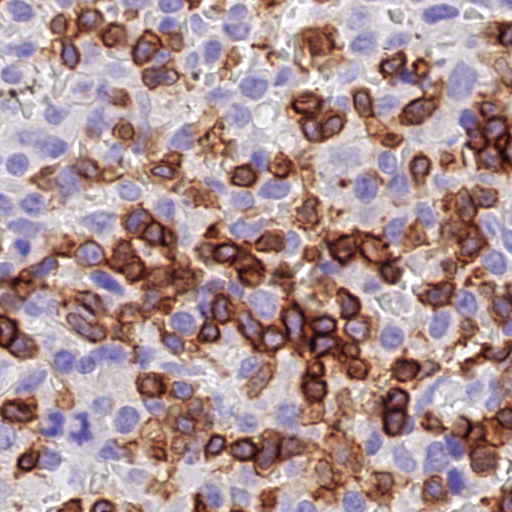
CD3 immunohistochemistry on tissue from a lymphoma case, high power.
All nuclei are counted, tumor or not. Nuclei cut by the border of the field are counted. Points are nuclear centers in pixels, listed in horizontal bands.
53% of the counted nuclei are positive (115 positive).
Positive:
(58, 23); (69, 55); (90, 20); (113, 33); (145, 47); (176, 41); (315, 40); (506, 34); (120, 98); (158, 77)
(204, 122); (306, 103); (330, 125); (362, 103); (375, 126); (392, 64); (419, 110); (420, 67); (489, 107); (493, 127)
(503, 71); (87, 166); (126, 131); (163, 171); (172, 157); (243, 176); (280, 165); (311, 129); (392, 139); (420, 164)
(445, 158); (476, 138); (490, 158); (502, 141); (89, 251); (121, 253); (135, 219); (152, 231); (224, 252); (270, 240)
(306, 212); (310, 253); (344, 247); (374, 249); (417, 233); (449, 228); (465, 204); (469, 246); (484, 195); (9, 302)
(43, 267); (90, 302); (130, 315); (133, 267); (151, 300); (157, 276); (166, 305); (183, 278); (220, 310); (250, 275)
(347, 303); (389, 272); (440, 293); (449, 267); (486, 289); (501, 306); (509, 291); (6, 329); (22, 344); (85, 326)
(174, 343); (209, 332); (249, 327); (271, 338); (293, 322); (316, 367); (321, 345); (322, 324); (350, 348); (356, 329)
(357, 368); (413, 369); (467, 327); (496, 352); (17, 412); (65, 399); (151, 384); (152, 431); (177, 445); (182, 390)
(185, 425); (196, 407); (215, 444); (290, 446); (313, 412); (315, 390); (393, 422); (396, 400); (433, 424); (461, 426)
(492, 431); (505, 416); (29, 459); (72, 506); (103, 506); (158, 452); (242, 449); (267, 449); (268, 497); (325, 474)
(340, 452); (384, 481); (433, 490); (483, 457); (507, 503)